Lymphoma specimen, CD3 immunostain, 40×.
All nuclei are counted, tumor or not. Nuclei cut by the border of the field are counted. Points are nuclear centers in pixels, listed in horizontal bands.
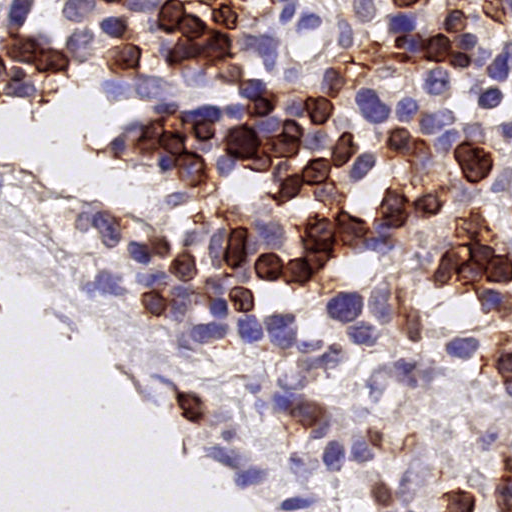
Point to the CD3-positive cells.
(21, 48) (51, 61) (112, 26) (127, 56) (169, 14) (182, 51) (190, 26) (216, 47) (224, 16) (405, 2)
(437, 47) (455, 20) (459, 59) (493, 10) (16, 72) (230, 74) (259, 107) (318, 109) (331, 82) (151, 136)
(171, 141) (189, 167) (203, 129) (241, 140) (258, 163) (279, 171) (282, 145) (288, 189) (292, 128) (316, 171)
(342, 149) (397, 139) (472, 161) (158, 244) (236, 247) (319, 235) (329, 195) (393, 203) (427, 204) (467, 225)
(481, 252) (153, 302) (183, 266) (241, 298) (268, 266) (297, 270) (450, 262) (470, 273) (499, 269) (413, 324)
(504, 363) (189, 404) (307, 413) (374, 436) (408, 443) (508, 386) (381, 493) (459, 501) (504, 492)
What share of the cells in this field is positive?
43% (59 positive).